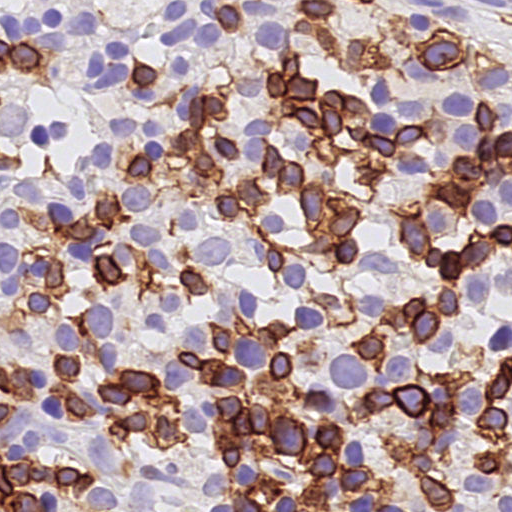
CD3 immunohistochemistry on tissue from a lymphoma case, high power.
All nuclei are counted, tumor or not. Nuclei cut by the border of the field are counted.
About 46% of the roughly 200 nuclei counted are positive.